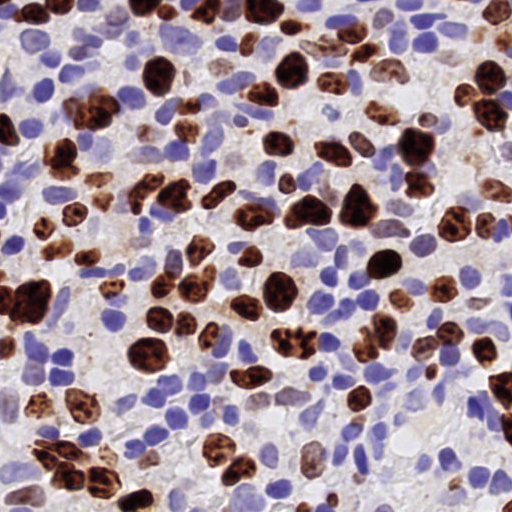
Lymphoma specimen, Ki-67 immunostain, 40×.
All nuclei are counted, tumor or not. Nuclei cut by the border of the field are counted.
Ki-67-positive nuclei: about 44% of roughly 240 counted